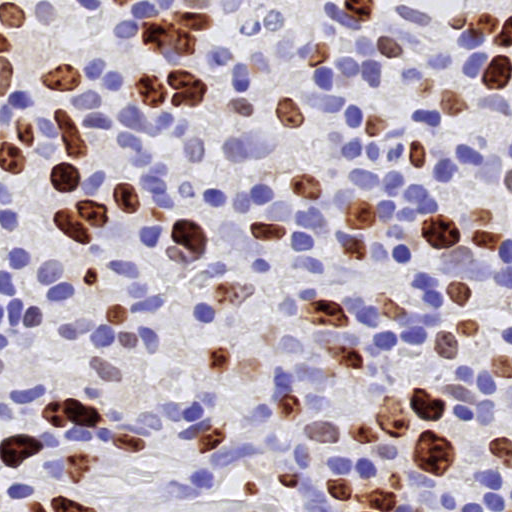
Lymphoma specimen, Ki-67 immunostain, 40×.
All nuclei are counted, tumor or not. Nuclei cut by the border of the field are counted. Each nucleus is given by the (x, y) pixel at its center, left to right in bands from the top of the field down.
Ki-67-positive nuclei: 80 (38% of all counted)
Positive:
(3, 44) (11, 14) (44, 12) (120, 2) (167, 37) (192, 20) (196, 2) (318, 54) (359, 8) (388, 47)
(412, 15) (458, 20) (483, 23) (505, 34) (4, 75) (62, 78) (149, 89) (186, 87) (239, 107) (288, 111)
(374, 125) (426, 88) (451, 102) (497, 73) (10, 158) (24, 133) (64, 177) (70, 135) (306, 186) (416, 154)
(508, 179) (71, 225) (92, 212) (126, 198) (176, 255) (189, 236) (266, 230) (354, 248) (360, 214) (440, 232)
(481, 216) (487, 239) (32, 317) (90, 276) (116, 314) (232, 292) (323, 313) (459, 292) (462, 264) (105, 370)
(127, 339) (219, 358) (249, 368) (346, 356) (446, 345) (467, 327) (501, 366) (54, 414) (80, 413) (128, 442)
(194, 429) (210, 439) (288, 408) (322, 432) (363, 433) (392, 417) (426, 405) (459, 392) (18, 449) (35, 507)
(68, 505) (79, 465) (250, 489) (289, 479) (339, 488) (380, 499) (386, 450) (395, 480) (433, 453) (501, 449)